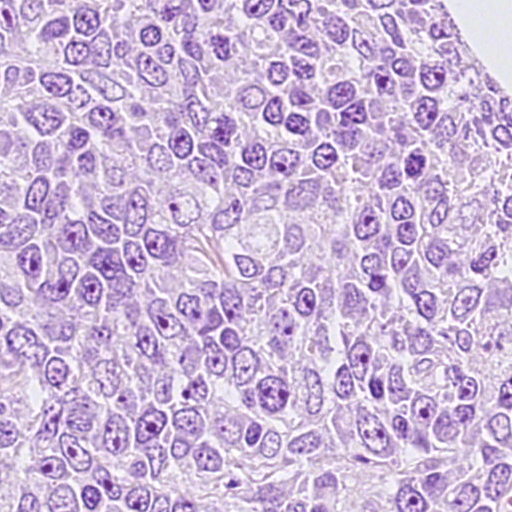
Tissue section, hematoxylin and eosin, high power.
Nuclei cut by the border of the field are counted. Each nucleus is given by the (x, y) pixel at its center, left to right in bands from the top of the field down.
The field holds 163 nuclei.
Nuclei:
(7, 17), (30, 8), (55, 27), (76, 52), (86, 20), (101, 48), (121, 48), (150, 34), (166, 13), (166, 52)
(189, 22), (193, 49), (206, 4), (220, 46), (256, 7), (277, 20), (296, 9), (303, 44), (335, 28), (360, 44)
(380, 3), (391, 28), (418, 2), (438, 31), (11, 73), (42, 117), (56, 83), (79, 96), (101, 117), (102, 84)
(150, 70), (188, 70), (196, 112), (223, 127), (250, 97), (273, 110), (276, 71), (296, 123), (299, 96), (301, 67)
(340, 93), (353, 113), (383, 80), (401, 66), (424, 111), (431, 76), (41, 156), (77, 137), (85, 161), (159, 157)
(180, 142), (203, 171), (213, 152), (242, 176), (254, 155), (284, 160), (323, 155), (348, 138), (391, 176), (414, 163)
(443, 130), (501, 134), (17, 231), (36, 194), (55, 205), (75, 232), (103, 228), (113, 205), (134, 212), (134, 255)
(156, 243), (183, 208), (227, 215), (293, 238), (303, 193), (367, 224), (401, 209), (406, 232), (437, 251), (438, 212)
(507, 206), (10, 295), (30, 260), (60, 281), (90, 288), (107, 262), (164, 318), (188, 305), (213, 318), (231, 302)
(245, 264), (275, 276), (305, 300), (350, 294), (369, 262), (376, 282), (399, 258), (411, 277), (425, 304), (465, 299)
(483, 259), (26, 344), (55, 370), (58, 328), (100, 332), (106, 377), (146, 341), (214, 355), (229, 339), (244, 365)
(283, 323), (343, 381), (359, 359), (418, 339), (422, 364), (452, 373), (463, 339), (7, 433), (49, 419), (78, 409)
(115, 434), (127, 400), (149, 424), (163, 389), (180, 447), (188, 421), (195, 389), (228, 429), (248, 396), (252, 433)
(270, 443), (271, 393), (305, 442), (312, 390), (372, 432), (375, 387), (397, 385), (399, 425), (423, 408), (440, 421)
(463, 414), (466, 388), (499, 425), (505, 395), (29, 503), (51, 467), (63, 499), (74, 452), (90, 496), (106, 481)
(137, 498), (138, 468), (155, 457), (160, 503), (182, 506), (207, 457), (326, 479), (409, 499), (432, 478), (465, 498)
(483, 508), (489, 453), (497, 480)